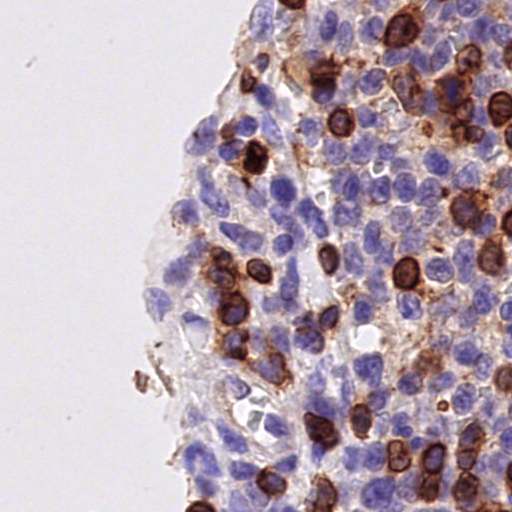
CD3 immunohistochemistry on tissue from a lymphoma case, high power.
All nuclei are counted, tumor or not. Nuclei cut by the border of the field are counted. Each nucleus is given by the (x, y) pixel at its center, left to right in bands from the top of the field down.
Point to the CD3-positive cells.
(261, 61); (292, 3); (401, 30); (467, 58); (507, 57); (247, 80); (324, 72); (341, 123); (405, 89); (451, 89)
(465, 111); (499, 108); (228, 128); (255, 157); (473, 133); (508, 135); (464, 211); (507, 222); (220, 257); (220, 277)
(235, 309); (259, 270); (328, 258); (330, 317); (405, 273); (490, 258); (236, 344); (270, 368); (429, 361); (504, 378)
(320, 428); (359, 420); (470, 435); (200, 506); (264, 486); (323, 496); (397, 456); (428, 488); (433, 457); (465, 487)
(466, 459); (490, 506); (509, 469)
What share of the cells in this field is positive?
31% (43 positive).